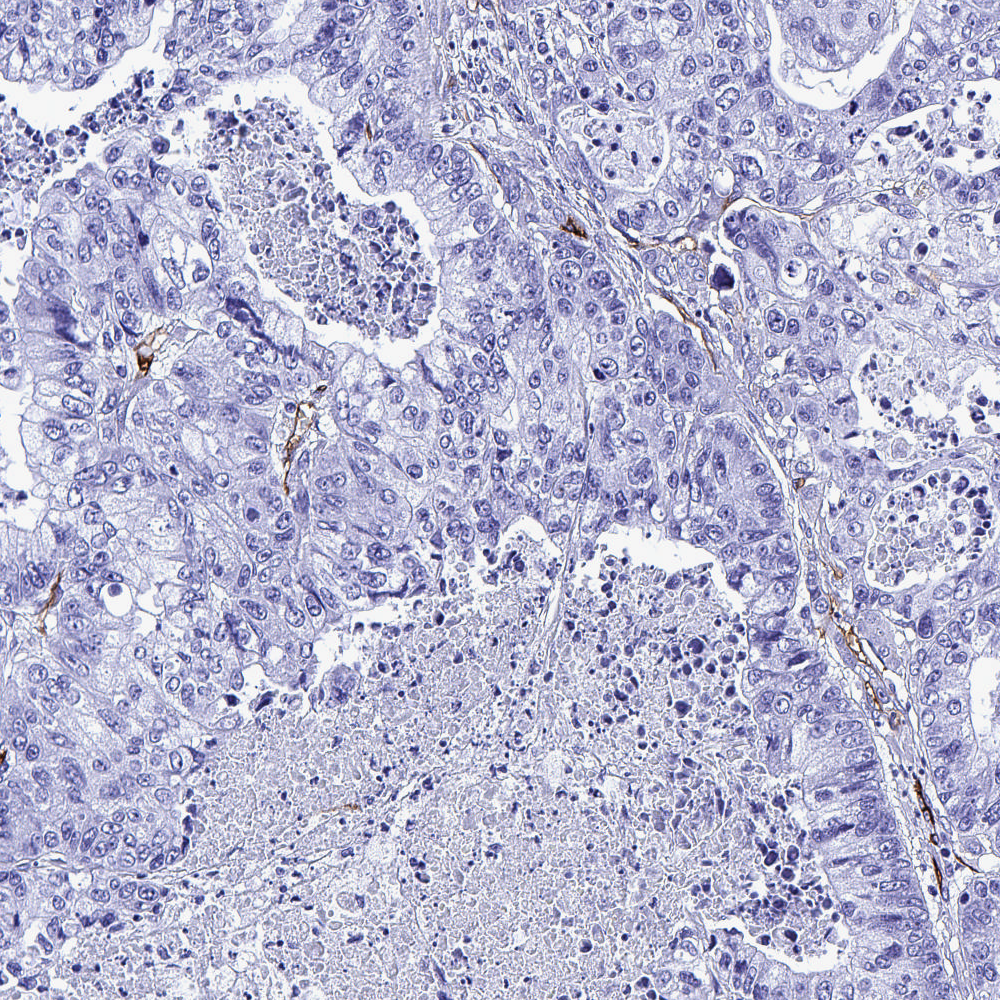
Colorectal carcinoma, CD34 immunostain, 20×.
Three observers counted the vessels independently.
The field holds about 11 CD34-positive vessels, or roughly 40 per mm². The observers' counts ran from 5 to 11.